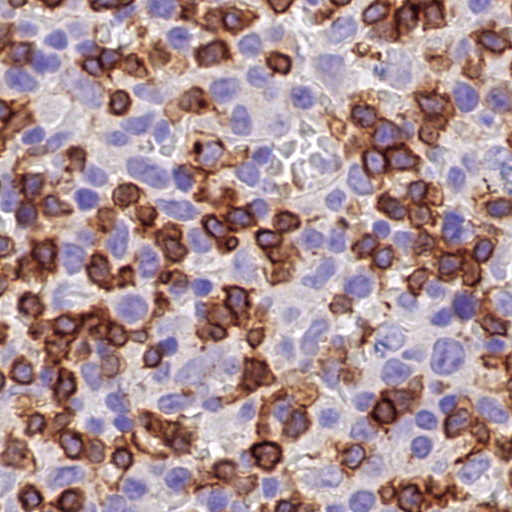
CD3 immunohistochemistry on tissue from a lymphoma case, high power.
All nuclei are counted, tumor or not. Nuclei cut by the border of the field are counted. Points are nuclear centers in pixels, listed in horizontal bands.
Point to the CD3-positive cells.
(17, 3); (21, 51); (50, 1); (107, 3); (109, 58); (159, 54); (212, 52); (231, 21); (279, 5); (279, 63)
(340, 2); (361, 48); (374, 12); (406, 14); (432, 14); (440, 62); (492, 41); (4, 110); (19, 120); (93, 67)
(119, 101); (133, 66); (224, 90); (336, 127); (364, 114); (431, 102); (474, 71); (32, 185); (77, 158); (373, 161)
(386, 133); (400, 157); (417, 189); (429, 133); (5, 245); (26, 214); (45, 251); (52, 205); (107, 218); (125, 194)
(146, 213); (171, 242); (214, 227); (231, 242); (267, 238); (277, 254); (284, 221); (365, 245); (391, 206); (418, 213)
(423, 241); (483, 249); (499, 207); (2, 283); (30, 305); (98, 269); (126, 274); (165, 276); (220, 316); (235, 298)
(339, 303); (384, 257); (417, 278); (449, 262); (470, 269); (1, 379); (21, 373); (36, 330); (46, 374); (55, 344)
(64, 324); (109, 365); (116, 334); (138, 335); (151, 357); (215, 331); (254, 336); (254, 374); (492, 324); (35, 424)
(59, 422); (64, 385); (71, 445); (296, 424); (305, 396); (383, 411); (399, 398); (457, 421); (480, 432); (13, 453)
(31, 497); (67, 499); (94, 451); (121, 457); (224, 470); (266, 453); (284, 507); (354, 455); (387, 492); (409, 498)
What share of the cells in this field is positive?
46% (100 positive).